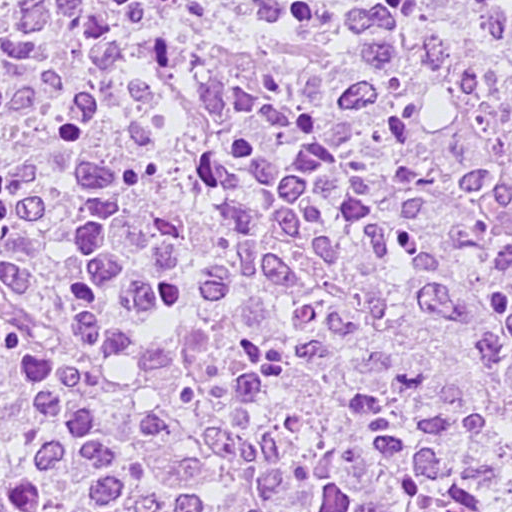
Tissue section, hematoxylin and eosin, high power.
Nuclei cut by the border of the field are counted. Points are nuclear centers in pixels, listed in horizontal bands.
The field holds 158 nuclei.
Nuclei:
(16, 48); (33, 18); (68, 6); (74, 22); (94, 27); (105, 54); (119, 1); (134, 11); (161, 51); (194, 8)
(267, 9); (300, 10); (357, 20); (377, 53); (382, 16); (393, 2); (407, 6); (433, 52); (496, 24); (21, 98)
(51, 78); (85, 105); (139, 90); (158, 120); (211, 95); (242, 100); (269, 82); (273, 115); (304, 122); (357, 95)
(393, 82); (408, 110); (468, 80); (478, 119); (0, 182); (13, 186); (23, 172); (68, 132); (93, 175); (129, 177)
(138, 133); (150, 168); (206, 169); (226, 177); (240, 148); (261, 170); (291, 187); (304, 162); (320, 151); (324, 184)
(341, 132); (353, 165); (358, 184); (376, 137); (397, 128); (404, 174); (425, 181); (456, 146); (472, 179); (497, 146)
(2, 209); (4, 231); (21, 245); (29, 208); (87, 236); (101, 207); (136, 239); (165, 226); (222, 242); (227, 208)
(241, 221); (268, 196); (287, 221); (311, 213); (325, 248); (353, 208); (376, 238); (406, 241); (412, 207); (480, 225)
(501, 193); (14, 276); (82, 291); (103, 269); (138, 296); (163, 256); (167, 292); (213, 289); (216, 271); (246, 256)
(253, 310); (277, 270); (305, 312); (377, 307); (424, 261); (436, 300); (498, 301); (503, 257); (10, 340); (22, 322)
(35, 368); (67, 375); (85, 326); (90, 378); (114, 341); (152, 357); (196, 339); (211, 370); (236, 366); (250, 349)
(269, 369); (272, 355); (310, 349); (334, 320); (347, 328); (381, 358); (409, 380); (488, 349); (508, 323); (29, 436)
(47, 402); (80, 422); (152, 424); (186, 393); (217, 391); (219, 441); (241, 418); (248, 386); (292, 423); (364, 403)
(379, 424); (387, 444); (431, 424); (451, 393); (473, 422); (23, 495); (48, 454); (90, 449); (104, 458); (105, 490)
(135, 469); (146, 504); (187, 468); (188, 503); (247, 451); (269, 448); (269, 483); (300, 472); (324, 465); (333, 499)
(348, 454); (409, 486); (423, 500); (425, 463); (441, 502); (462, 496); (468, 473); (485, 474)